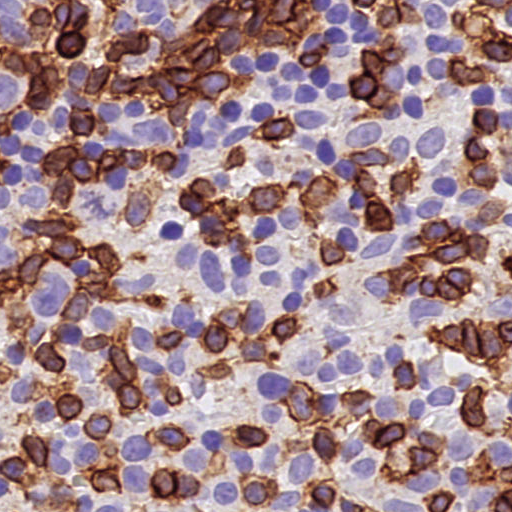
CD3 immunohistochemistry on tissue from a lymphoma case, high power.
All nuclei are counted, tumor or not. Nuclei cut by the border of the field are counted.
About 42% of the roughly 260 nuclei counted are positive.